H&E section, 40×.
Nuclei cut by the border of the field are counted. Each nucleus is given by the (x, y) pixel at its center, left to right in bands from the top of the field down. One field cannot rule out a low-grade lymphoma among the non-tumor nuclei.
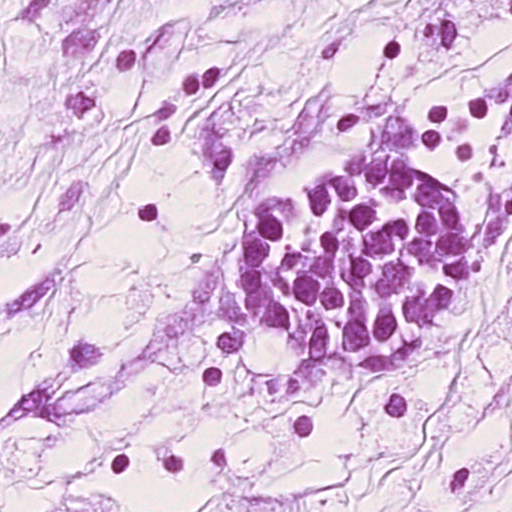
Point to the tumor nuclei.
(33, 10) (79, 41) (125, 59) (447, 33) (79, 103) (222, 158) (343, 187) (356, 165) (377, 170) (396, 134)
(400, 173) (71, 196) (253, 250) (268, 227) (318, 198) (329, 242) (361, 216) (376, 244) (393, 192) (396, 228)
(421, 250) (425, 224) (427, 195) (449, 215) (453, 243) (493, 201) (508, 206) (229, 308) (251, 280) (268, 308)
(305, 289) (322, 266) (331, 297) (359, 265) (392, 278) (425, 305) (457, 270) (84, 354) (230, 341) (318, 344)
(354, 335) (375, 363) (384, 326)
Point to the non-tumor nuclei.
(332, 48) (391, 49) (429, 29) (165, 111) (190, 84) (210, 77) (347, 121) (437, 114) (478, 108) (161, 135)
(430, 138) (464, 152) (148, 213) (495, 228) (29, 296) (280, 282) (290, 259) (475, 266) (212, 376) (36, 406)
(271, 386) (292, 386) (304, 426) (395, 406) (119, 463) (172, 463) (218, 458) (459, 479)
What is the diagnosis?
DLBCL.
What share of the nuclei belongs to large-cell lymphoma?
43 of 71 nuclei (61%) belong to lymphoma cells.
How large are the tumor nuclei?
The typical tumor nucleus covers about 1.8 times the area of a non-tumor nucleus.